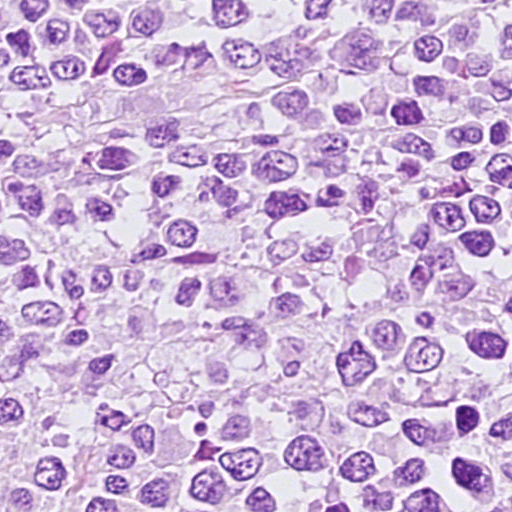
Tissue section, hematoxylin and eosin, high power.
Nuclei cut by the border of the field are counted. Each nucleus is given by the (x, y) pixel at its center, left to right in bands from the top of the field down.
Nuclei:
(3, 57); (19, 40); (33, 8); (57, 30); (75, 3); (100, 23); (107, 56); (148, 20); (183, 56); (227, 12)
(241, 52); (286, 56); (315, 8); (361, 41); (362, 61); (378, 10); (414, 13); (427, 48); (450, 63); (458, 31)
(486, 0); (507, 42); (29, 76); (68, 67); (128, 73); (291, 102); (347, 112); (406, 112); (427, 85); (477, 64)
(500, 90); (5, 147); (26, 161); (116, 158); (117, 133); (162, 133); (165, 185); (189, 156); (207, 187); (229, 164)
(265, 139); (279, 161); (334, 144); (409, 166); (413, 145); (456, 133); (457, 187); (461, 160); (473, 134); (497, 133)
(500, 169); (12, 251); (30, 199); (63, 215); (99, 209); (150, 252); (182, 232); (226, 195); (282, 203); (286, 249)
(319, 252); (329, 195); (367, 194); (385, 244); (419, 235); (447, 215); (477, 241); (484, 208); (26, 277); (42, 312)
(68, 278); (76, 291); (80, 314); (100, 279); (132, 279); (187, 291); (197, 257); (223, 290); (289, 303); (353, 266)
(399, 292); (419, 278); (425, 319); (445, 258); (457, 284); (508, 305); (2, 327); (15, 362); (75, 336); (100, 363)
(217, 372); (238, 327); (261, 338); (291, 368); (355, 363); (386, 334); (421, 354); (485, 343); (9, 410); (115, 419)
(143, 437); (200, 428); (205, 408); (236, 427); (309, 413); (365, 413); (414, 430); (466, 417); (502, 426); (21, 496)
(49, 472); (101, 505); (115, 484); (121, 457); (154, 492); (205, 451); (207, 485); (241, 462); (260, 500); (304, 453)
(337, 508); (358, 466); (376, 497); (411, 469); (421, 501); (469, 474)
The field holds 126 nuclei.